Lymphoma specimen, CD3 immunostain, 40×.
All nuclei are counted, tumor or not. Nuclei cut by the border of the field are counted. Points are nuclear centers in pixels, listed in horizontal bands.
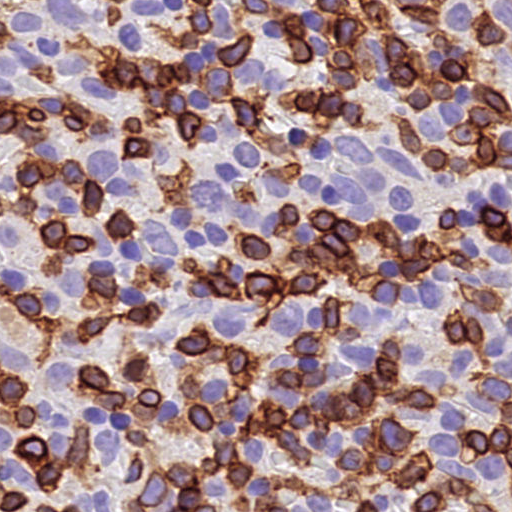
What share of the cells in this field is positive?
51%: 127 of 251.
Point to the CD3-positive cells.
(1, 28); (188, 40); (200, 21); (203, 1); (235, 51); (255, 5); (272, 28); (295, 25); (298, 50); (329, 4)
(341, 59); (344, 30); (371, 9); (395, 50); (420, 12); (490, 32); (7, 120); (36, 115); (49, 105); (72, 123)
(125, 72); (133, 123); (147, 70); (155, 96); (175, 103); (188, 124); (217, 80); (244, 113); (303, 101); (330, 103)
(343, 78); (350, 112); (406, 72); (418, 98); (441, 90); (451, 70); (479, 116); (495, 100); (29, 175); (30, 134)
(72, 171); (132, 145); (289, 170); (408, 135); (434, 158); (458, 163); (464, 133); (485, 149); (505, 141); (25, 204)
(53, 232); (76, 242); (92, 195); (119, 225); (255, 247); (289, 214); (323, 220); (323, 255); (334, 244); (346, 231)
(406, 248); (428, 249); (447, 218); (493, 217); (28, 304); (103, 286); (138, 314); (222, 285); (259, 284); (301, 258)
(303, 283); (331, 312); (412, 268); (458, 259); (483, 298); (93, 377); (96, 324); (135, 368); (193, 343); (237, 361)
(290, 378); (306, 344); (313, 378); (349, 334); (386, 369); (391, 349); (455, 331); (473, 331); (11, 389); (24, 416)
(34, 447); (79, 446); (110, 400); (135, 437); (143, 411); (148, 396); (189, 387); (199, 417); (276, 417); (291, 444)
(300, 418); (316, 439); (328, 406); (363, 393); (394, 435); (420, 399); (477, 440); (500, 438); (11, 501); (44, 509)
(47, 474); (133, 470); (153, 490); (179, 474); (188, 498); (204, 509); (210, 465); (225, 452); (240, 474); (277, 509)
(352, 459); (383, 463); (408, 475); (427, 502); (458, 487); (481, 508); (508, 456)
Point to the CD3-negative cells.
(24, 54); (25, 22); (47, 46); (65, 13); (129, 37); (146, 6); (172, 3); (193, 61); (208, 51); (221, 23)
(312, 19); (317, 45); (434, 58); (458, 17); (502, 11); (5, 87); (7, 65); (71, 64); (97, 88); (197, 99)
(248, 71); (274, 80); (383, 83); (430, 125); (450, 112); (461, 93); (7, 183); (45, 152); (55, 190); (102, 164)
(118, 187); (160, 155); (208, 133); (226, 170); (246, 154); (276, 187); (296, 135); (310, 183); (320, 149); (347, 188)
(353, 149); (371, 178); (397, 162); (442, 179); (7, 235); (45, 211); (67, 205); (102, 241); (130, 249); (158, 237)
(180, 217); (193, 239); (207, 195); (214, 233); (269, 223); (304, 234); (329, 195); (361, 211); (399, 198); (406, 222)
(465, 218); (469, 246); (473, 194); (479, 204); (498, 194); (499, 253); (12, 278); (51, 302); (72, 284); (101, 268)
(131, 296); (160, 264); (200, 289); (236, 273); (287, 319); (314, 317); (359, 315); (385, 292); (387, 268); (407, 294)
(427, 293); (441, 272); (469, 279); (495, 277); (12, 358); (59, 374); (176, 360); (228, 326); (282, 361); (307, 365)
(338, 369); (357, 352); (411, 354); (430, 377); (460, 362); (494, 346); (4, 439); (43, 409); (58, 420); (58, 444)
(94, 415); (106, 445); (119, 420); (167, 411); (212, 390); (226, 427); (241, 407); (284, 397); (334, 444); (361, 434)
(443, 444); (450, 416); (477, 402); (496, 389); (3, 472); (18, 471); (100, 501); (214, 486); (252, 449); (258, 486)
(318, 503); (381, 501); (455, 470); (490, 468)